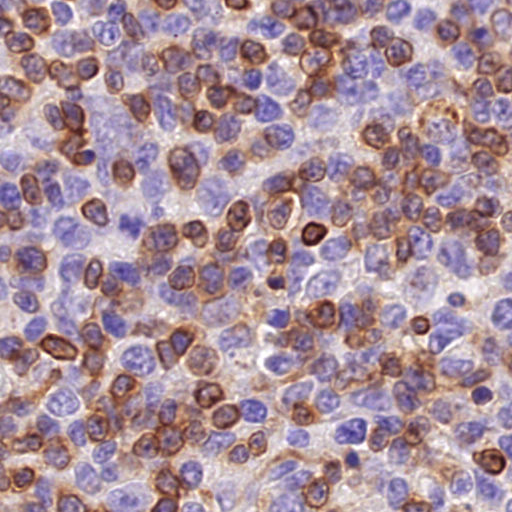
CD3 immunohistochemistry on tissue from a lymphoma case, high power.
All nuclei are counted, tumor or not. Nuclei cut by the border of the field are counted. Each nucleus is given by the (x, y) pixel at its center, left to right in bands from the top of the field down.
Positive:
(4, 26), (18, 41), (36, 19), (132, 26), (166, 3), (175, 58), (237, 3), (253, 52), (282, 7), (293, 44)
(304, 18), (314, 60), (324, 38), (336, 11), (372, 8), (390, 47), (448, 30), (480, 38), (489, 63), (501, 22)
(14, 87), (33, 67), (52, 116), (63, 74), (72, 115), (87, 67), (114, 81), (137, 105), (150, 64), (188, 86)
(202, 121), (207, 73), (219, 95), (243, 104), (299, 104), (319, 85), (482, 89), (504, 80), (30, 188), (70, 144)
(84, 157), (122, 171), (183, 168), (226, 128), (231, 161), (273, 183), (312, 169), (363, 177), (373, 135), (390, 157)
(403, 133), (433, 180), (484, 162), (489, 141), (2, 218), (15, 220), (95, 211), (164, 237), (196, 233), (224, 239)
(238, 214), (277, 250), (280, 211), (312, 233), (340, 213), (357, 230), (378, 226), (380, 194), (391, 213), (403, 250)
(411, 205), (432, 219), (460, 219), (485, 207), (488, 242), (506, 221), (31, 259), (92, 273), (111, 286), (181, 277)
(212, 276), (276, 282), (323, 314), (368, 306), (9, 346), (25, 361), (58, 347), (92, 336), (93, 364), (181, 339)
(201, 359), (303, 342), (351, 375), (364, 320), (373, 335), (391, 367), (420, 324), (420, 378), (475, 378), (7, 426)
(21, 407), (27, 443), (89, 390), (97, 427), (111, 413), (121, 386), (131, 406), (145, 421), (146, 446), (168, 411)
(170, 439), (194, 430), (209, 394), (225, 416), (257, 442), (301, 415), (378, 438), (405, 398), (416, 429), (482, 395)
(3, 453), (3, 480), (23, 477), (33, 507), (57, 456), (69, 503), (165, 505), (167, 482), (239, 454), (316, 493)
(332, 472), (417, 506), (490, 460)
56% of the counted nuclei are positive (133 positive).